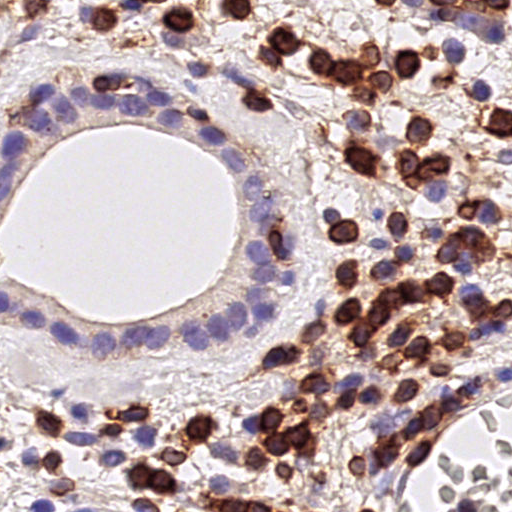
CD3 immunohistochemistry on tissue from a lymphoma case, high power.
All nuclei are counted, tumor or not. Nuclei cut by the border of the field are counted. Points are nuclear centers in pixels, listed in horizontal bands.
53% of the counted nuclei are positive (77 positive).
Positive:
(35, 9); (103, 19); (180, 18); (238, 7); (270, 57); (284, 41); (320, 62); (370, 53); (386, 1); (407, 63)
(442, 1); (446, 12); (497, 3); (100, 83); (197, 112); (258, 100); (346, 71); (357, 118); (364, 95); (381, 81)
(500, 121); (361, 159); (407, 162); (418, 129); (432, 166); (277, 243); (330, 214); (344, 231); (396, 225); (448, 250)
(468, 209); (477, 243); (347, 272); (348, 311); (378, 311); (385, 272); (392, 297); (411, 289); (439, 285); (503, 308)
(272, 357); (313, 333); (314, 383); (362, 333); (390, 361); (399, 336); (416, 348); (440, 369); (453, 341); (491, 325)
(48, 423); (113, 428); (133, 413); (199, 427); (271, 418); (275, 443); (298, 434); (317, 411); (347, 398); (370, 394)
(405, 390); (413, 425); (431, 416); (449, 399); (51, 461); (61, 485); (139, 474); (144, 505); (162, 481); (173, 455)
(233, 506); (256, 457); (258, 507); (284, 470); (356, 465); (387, 452); (418, 452)